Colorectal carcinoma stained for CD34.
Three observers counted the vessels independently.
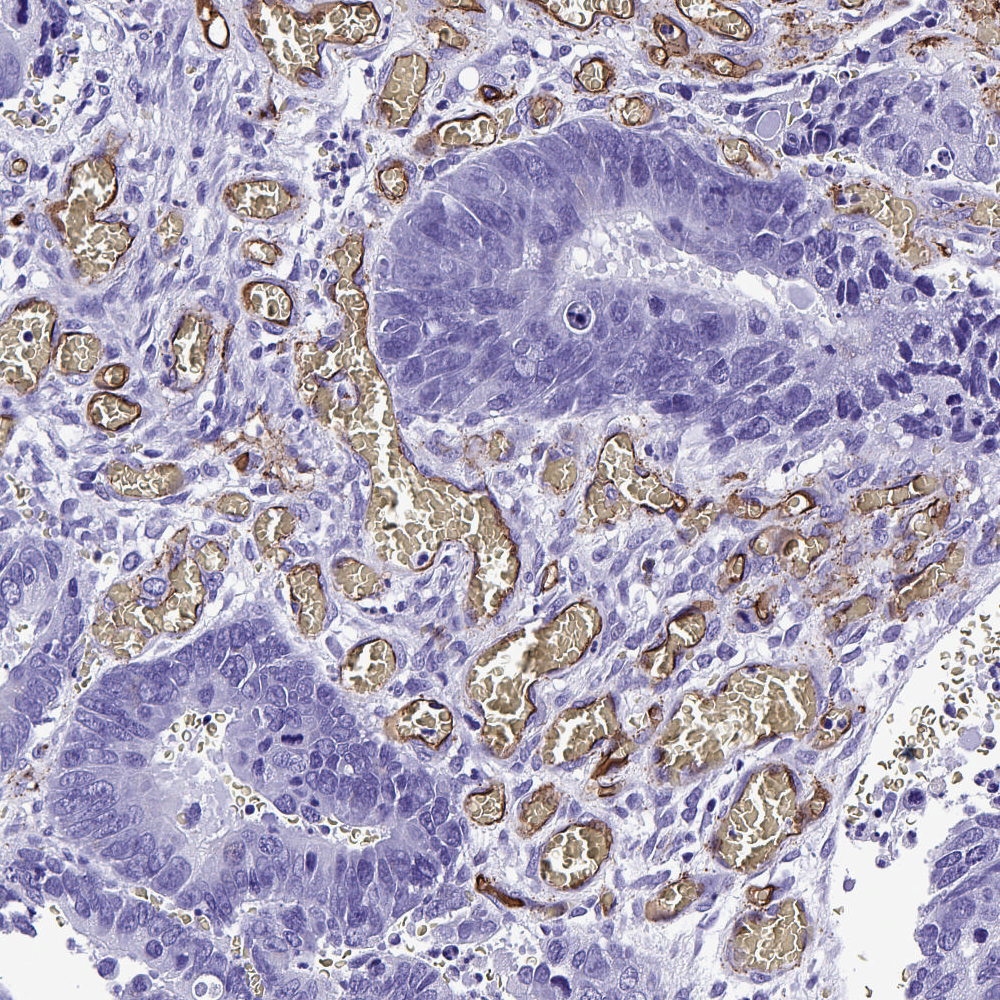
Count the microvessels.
About 69 (median of the three counts; range 54 to 72).